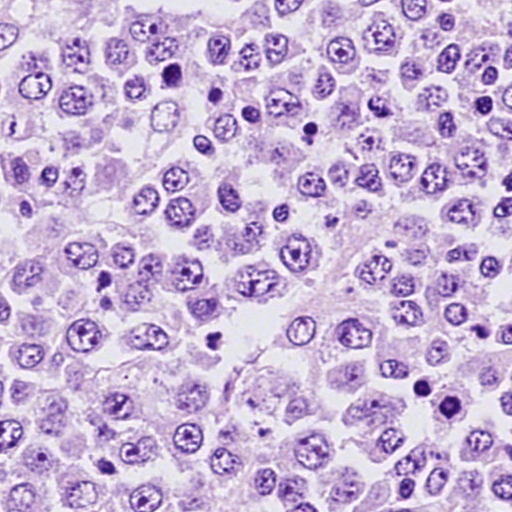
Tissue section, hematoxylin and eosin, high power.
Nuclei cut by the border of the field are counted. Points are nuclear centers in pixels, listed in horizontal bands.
Nuclei:
(7, 34) (35, 60) (76, 54) (115, 50) (147, 26) (163, 48) (217, 47) (249, 55) (275, 46) (287, 5)
(341, 49) (366, 1) (379, 35) (414, 8) (429, 38) (446, 21) (448, 58) (475, 58) (507, 57) (8, 124)
(34, 85) (76, 99) (135, 86) (164, 116) (170, 74) (215, 94) (225, 125) (250, 112) (281, 102) (324, 84)
(347, 113) (378, 107) (409, 69) (432, 96) (446, 124) (483, 103) (489, 75) (498, 127) (507, 96) (19, 170)
(50, 174) (75, 181) (175, 179) (201, 143) (310, 128) (311, 184) (338, 173) (369, 139) (369, 177) (402, 166)
(434, 177) (471, 162) (508, 182) (25, 208) (81, 253) (123, 255) (146, 199) (179, 211) (203, 237) (228, 197)
(251, 230) (280, 212) (295, 252) (330, 219) (362, 208) (410, 225) (461, 211) (462, 252) (503, 208) (3, 309)
(27, 272) (103, 279) (104, 302) (136, 294) (150, 267) (186, 272) (202, 307) (255, 280) (375, 269) (401, 285)
(408, 312) (416, 256) (446, 284) (455, 313) (488, 265) (29, 355) (33, 324) (57, 358) (82, 334) (147, 336)
(213, 339) (301, 330) (352, 333) (353, 370) (393, 368) (436, 351) (480, 329) (487, 375) (507, 334) (1, 388)
(9, 432) (18, 389) (54, 416) (118, 405) (188, 437) (192, 394) (229, 433) (298, 407) (376, 408) (389, 440)
(422, 387) (449, 405) (479, 439) (506, 401) (21, 497) (38, 459) (81, 494) (106, 465) (137, 450) (145, 498)
(224, 461) (264, 480) (292, 488) (304, 507) (312, 451) (345, 486) (406, 487) (410, 462) (436, 480) (439, 455)
(470, 480) (503, 486)
The field holds 132 nuclei.